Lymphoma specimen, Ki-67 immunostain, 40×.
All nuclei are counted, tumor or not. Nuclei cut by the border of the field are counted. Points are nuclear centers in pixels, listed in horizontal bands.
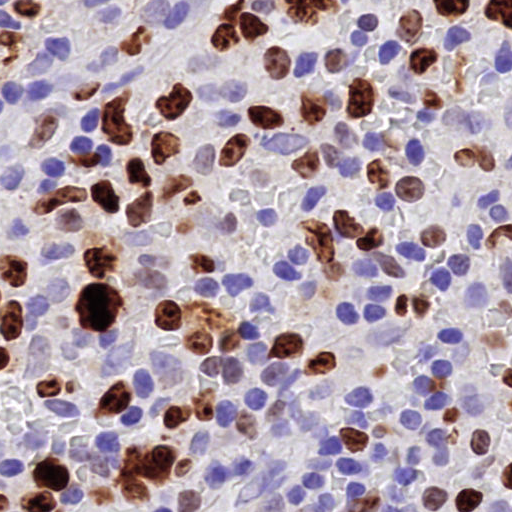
Ki-67-positive nuclei: 92 (43% of all counted)
Positive:
(9, 38) (26, 7) (133, 42) (225, 37) (231, 11) (251, 26) (276, 62) (301, 10) (325, 3) (335, 60)
(410, 27) (422, 59) (452, 6) (500, 11) (44, 127) (85, 90) (117, 120) (174, 102) (264, 117) (311, 106)
(360, 98) (431, 99) (82, 152) (137, 172) (164, 146) (175, 184) (204, 159) (234, 149) (307, 164) (330, 153)
(345, 135) (378, 173) (409, 188) (463, 157) (483, 157) (59, 199) (68, 220) (105, 196) (140, 208) (184, 226)
(192, 197) (227, 224) (318, 238) (346, 223) (370, 240) (432, 236) (498, 235) (13, 269) (98, 261) (98, 306)
(146, 259) (150, 278) (167, 315) (201, 315) (202, 263) (332, 270) (387, 264) (401, 305) (420, 304) (3, 357)
(11, 320) (197, 341) (212, 365) (228, 341) (285, 345) (319, 362) (380, 370) (493, 340) (507, 377) (49, 386)
(114, 399) (173, 415) (203, 403) (246, 424) (275, 409) (353, 438) (436, 384) (451, 414) (479, 441) (3, 501)
(38, 501) (51, 474) (100, 464) (101, 494) (132, 489) (147, 461) (182, 466) (188, 500) (363, 504) (433, 496)
(467, 500) (506, 477)